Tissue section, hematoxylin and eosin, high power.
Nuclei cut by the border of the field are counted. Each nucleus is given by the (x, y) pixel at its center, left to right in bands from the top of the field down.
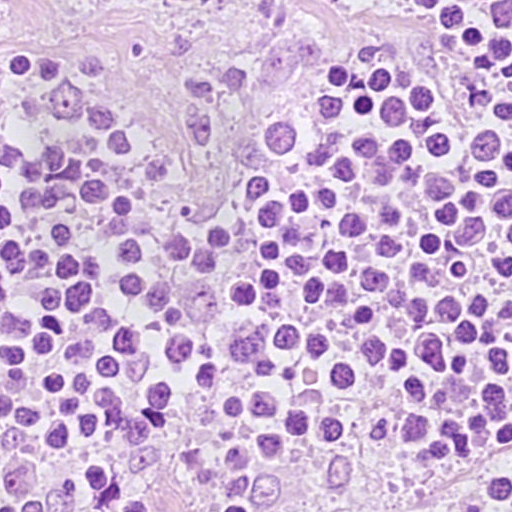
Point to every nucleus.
(279, 61) (308, 51) (368, 52) (426, 3) (451, 15) (471, 36) (482, 61) (499, 47) (501, 12) (19, 64)
(48, 68) (66, 101) (90, 65) (99, 116) (232, 78) (329, 105) (337, 75) (362, 104) (379, 80) (393, 111)
(403, 78) (420, 98) (421, 123) (478, 95) (502, 110) (507, 70) (9, 155) (31, 170) (52, 156) (66, 171)
(94, 190) (118, 142) (154, 170) (202, 129) (257, 186) (280, 137) (320, 154) (343, 169) (366, 146) (399, 151)
(437, 144) (439, 188) (485, 145) (486, 177) (507, 159) (4, 216) (29, 197) (49, 197) (60, 233) (122, 205)
(129, 251) (177, 247) (217, 236) (269, 213) (269, 249) (291, 237) (298, 200) (327, 196) (351, 225) (388, 246)
(389, 214) (429, 243) (447, 214) (468, 200) (470, 229) (503, 205) (12, 256) (38, 256) (50, 298) (66, 266)
(77, 296) (90, 267) (97, 317) (130, 284) (158, 294) (172, 315) (203, 259) (244, 294) (269, 277) (297, 263)
(312, 289) (334, 260) (336, 293) (363, 314) (373, 279) (397, 297) (417, 309) (418, 269) (448, 308) (458, 269)
(478, 305) (502, 265) (13, 355) (14, 323) (14, 372) (42, 342) (50, 323) (53, 382) (79, 348) (80, 383)
(106, 366) (124, 341) (139, 367) (178, 348) (205, 374) (206, 350) (246, 346) (264, 367) (286, 336) (316, 344)
(342, 375) (373, 349) (396, 358) (432, 353) (458, 363) (465, 331) (498, 359) (5, 404) (12, 437) (25, 415)
(58, 436) (68, 405) (87, 423) (103, 396) (136, 432) (153, 416) (159, 395) (232, 406) (262, 405) (268, 443)
(296, 421) (330, 427) (378, 430) (414, 387) (414, 426) (449, 428) (461, 443) (477, 422) (492, 394) (504, 433)
(7, 508) (16, 481) (32, 506) (59, 501) (96, 476) (107, 495) (135, 507) (142, 458) (235, 508) (236, 458)
(237, 485) (265, 489) (338, 471) (439, 448) (498, 487)
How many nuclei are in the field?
The field holds 155 nuclei.